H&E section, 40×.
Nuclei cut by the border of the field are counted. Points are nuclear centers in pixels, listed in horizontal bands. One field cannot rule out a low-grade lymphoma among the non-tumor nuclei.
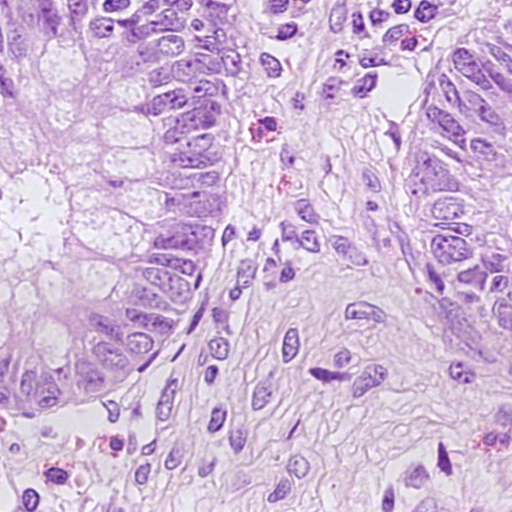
Tumor nuclei:
None.
Non-tumor nuclei:
(14, 33) (26, 15) (48, 16) (76, 12) (101, 25) (115, 5) (139, 13) (156, 25) (161, 48) (168, 2)
(183, 4) (197, 24) (205, 53) (217, 12) (219, 34) (229, 60) (278, 5) (287, 30) (337, 15) (340, 58)
(358, 24) (374, 55) (377, 16) (400, 5) (413, 39) (425, 11) (500, 57) (503, 42) (6, 83) (159, 75)
(164, 101) (184, 69) (190, 123) (201, 88) (207, 105) (270, 64) (298, 100) (331, 88) (364, 85) (447, 126)
(454, 97) (469, 66) (481, 107) (493, 70) (115, 182) (185, 180) (194, 158) (196, 142) (265, 128) (283, 183)
(286, 155) (325, 162) (370, 180) (394, 133) (428, 176) (444, 149) (482, 148) (185, 238) (196, 204) (228, 233)
(254, 232) (276, 249) (289, 232) (306, 211) (309, 240) (348, 250) (371, 205) (382, 242) (403, 243) (448, 207)
(449, 248) (456, 227) (145, 298) (168, 283) (173, 262) (199, 310) (243, 276) (268, 263) (270, 284) (286, 274)
(364, 312) (417, 289) (434, 277) (466, 296) (473, 277) (492, 261) (498, 283) (504, 312) (4, 366) (27, 380)
(89, 375) (106, 326) (110, 355) (138, 342) (148, 361) (149, 320) (178, 352) (202, 356) (210, 373) (219, 347)
(220, 320) (290, 344) (329, 375) (341, 357) (368, 379) (461, 371) (2, 423) (3, 394) (13, 447) (27, 414)
(46, 390) (48, 431) (79, 442) (111, 409) (131, 442) (136, 409) (148, 447) (166, 400) (218, 416) (237, 437)
(262, 391) (293, 429) (491, 440) (503, 414) (30, 499) (56, 474) (142, 472) (175, 454) (206, 464) (239, 480)
(280, 490) (298, 465) (387, 499) (416, 474) (426, 505) (443, 459)
None of the 136 nuclei belongs to large-cell lymphoma.